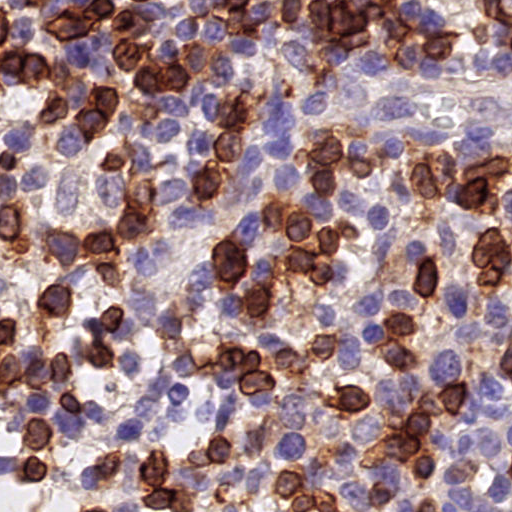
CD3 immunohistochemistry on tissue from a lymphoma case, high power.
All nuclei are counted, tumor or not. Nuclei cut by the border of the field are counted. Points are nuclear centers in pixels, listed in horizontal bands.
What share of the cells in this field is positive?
42% (94 positive).
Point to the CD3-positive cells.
(3, 25); (10, 61); (36, 3); (70, 24); (99, 7); (117, 59); (122, 20); (195, 58); (238, 2); (290, 10)
(318, 13); (333, 55); (344, 17); (355, 39); (408, 55); (438, 48); (479, 33); (491, 8); (34, 68); (55, 109)
(92, 121); (106, 101); (142, 110); (146, 81); (176, 76); (236, 115); (7, 159); (112, 162); (142, 191); (206, 182)
(227, 147); (323, 182); (326, 151); (359, 167); (422, 180); (442, 166); (488, 166); (9, 222); (20, 243); (62, 247)
(102, 244); (131, 224); (272, 216); (299, 230); (328, 240); (350, 231); (473, 192); (487, 246); (56, 298); (109, 273)
(229, 260); (257, 301); (299, 260); (321, 273); (426, 278); (490, 276); (6, 330); (8, 369); (38, 373); (60, 366)
(94, 327); (98, 354); (116, 322); (231, 357); (251, 361); (256, 381); (285, 358); (323, 346); (393, 353); (399, 324)
(507, 362); (37, 433); (68, 402); (254, 440); (350, 398); (392, 445); (408, 447); (418, 424); (429, 403); (453, 397)
(34, 468); (108, 462); (154, 468); (159, 498); (198, 458); (219, 449); (287, 483); (302, 503); (324, 500); (325, 452)
(372, 454); (379, 494); (423, 467); (426, 506)